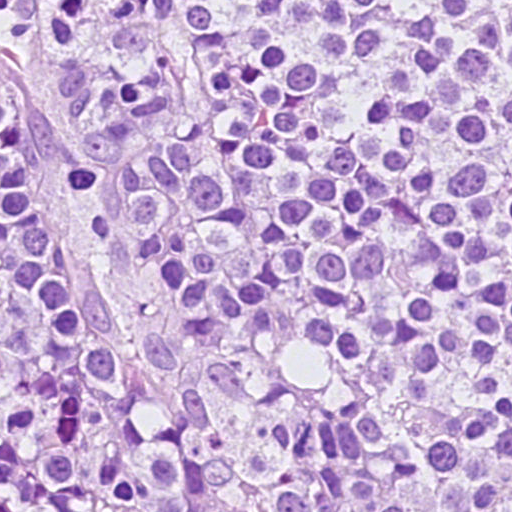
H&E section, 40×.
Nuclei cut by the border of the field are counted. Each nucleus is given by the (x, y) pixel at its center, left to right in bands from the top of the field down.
The field holds 170 nuclei.
Nuclei:
(2, 3), (18, 29), (26, 8), (60, 30), (70, 6), (124, 8), (132, 36), (140, 4), (161, 6), (161, 60)
(197, 16), (209, 38), (258, 37), (267, 5), (271, 56), (332, 11), (332, 43), (363, 1), (365, 41), (421, 27)
(425, 60), (442, 44), (453, 5), (472, 63), (487, 35), (71, 82), (79, 102), (106, 97), (128, 93), (149, 79)
(149, 106), (218, 105), (220, 80), (249, 74), (262, 118), (269, 94), (284, 121), (291, 100), (300, 76), (378, 111)
(400, 79), (415, 110), (448, 90), (481, 104), (507, 111), (9, 136), (12, 178), (30, 157), (41, 134), (80, 178)
(100, 147), (118, 130), (130, 178), (161, 171), (177, 156), (227, 145), (237, 128), (242, 180), (257, 155), (269, 135)
(290, 181), (295, 152), (311, 132), (321, 188), (340, 160), (370, 182), (393, 160), (405, 136), (421, 180), (467, 179)
(470, 128), (2, 232), (14, 202), (28, 219), (35, 240), (99, 225), (144, 209), (150, 245), (175, 242), (205, 192)
(230, 214), (271, 233), (294, 210), (320, 226), (350, 232), (352, 200), (369, 215), (400, 210), (425, 252), (441, 213)
(453, 238), (475, 250), (479, 206), (27, 273), (52, 294), (58, 257), (94, 312), (172, 272), (193, 293), (202, 262)
(229, 306), (250, 292), (261, 319), (267, 275), (291, 259), (327, 296), (330, 267), (354, 303), (367, 262), (419, 308)
(445, 280), (459, 303), (494, 292), (59, 351), (65, 321), (99, 362), (157, 352), (205, 325), (220, 373), (318, 330)
(347, 344), (381, 326), (403, 331), (425, 357), (447, 340), (481, 350), (485, 323), (508, 333), (20, 418), (45, 384)
(66, 428), (69, 405), (124, 404), (131, 433), (173, 431), (194, 407), (215, 442), (272, 394), (280, 434), (304, 439)
(326, 439), (346, 440), (348, 409), (368, 428), (417, 388), (453, 426), (475, 428), (486, 385), (503, 406), (504, 442)
(3, 507), (4, 472), (6, 452), (39, 490), (58, 467), (58, 501), (106, 472), (122, 490), (140, 489), (163, 470)
(192, 475), (216, 471), (289, 503), (331, 481), (361, 490), (392, 452), (393, 509), (404, 468), (441, 455), (483, 494)